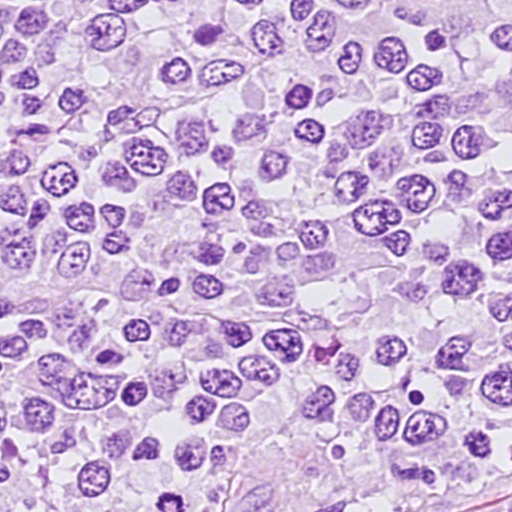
H&E section, 40×.
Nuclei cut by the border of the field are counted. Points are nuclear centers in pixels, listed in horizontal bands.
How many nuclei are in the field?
The field holds 127 nuclei.
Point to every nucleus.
(1, 29) (7, 12) (12, 51) (30, 20) (49, 44) (106, 30) (125, 5) (207, 32) (248, 1) (266, 37)
(300, 8) (321, 29) (350, 3) (350, 57) (391, 54) (400, 12) (433, 40) (502, 36) (1, 73) (1, 96)
(24, 78) (29, 103) (71, 100) (119, 114) (128, 127) (147, 116) (175, 70) (220, 71) (249, 126) (298, 96)
(323, 96) (423, 76) (433, 107) (17, 161) (58, 178) (86, 152) (118, 176) (146, 158) (181, 185) (190, 135)
(222, 153) (275, 163) (309, 130) (337, 152) (350, 185) (364, 128) (385, 160) (415, 191) (426, 134) (435, 156)
(457, 176) (466, 142) (13, 200) (16, 247) (37, 212) (54, 241) (80, 216) (112, 214) (115, 241) (209, 253)
(218, 198) (253, 209) (264, 229) (286, 250) (313, 233) (375, 216) (397, 240) (435, 251) (496, 203) (499, 244)
(5, 306) (32, 305) (68, 313) (73, 258) (137, 283) (168, 285) (207, 285) (277, 290) (305, 319) (318, 261)
(411, 289) (460, 277) (499, 305) (13, 345) (33, 328) (51, 368) (82, 335) (108, 356) (136, 329) (162, 380)
(175, 331) (219, 382) (235, 332) (259, 368) (283, 342) (326, 350) (346, 365) (390, 349) (453, 353) (454, 383)
(507, 340) (2, 415) (9, 446) (38, 413) (90, 390) (117, 443) (133, 392) (146, 447) (200, 406) (234, 416)
(317, 401) (360, 406) (386, 422) (415, 396) (423, 426) (477, 442) (498, 384) (3, 472) (93, 478) (169, 502)
(190, 452) (217, 455) (257, 496) (334, 507) (336, 451) (407, 472) (428, 475)